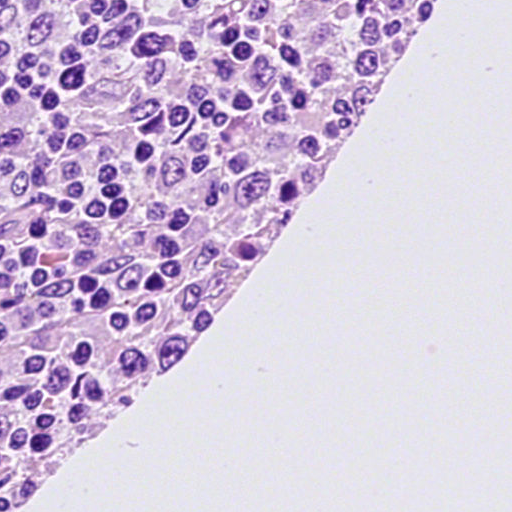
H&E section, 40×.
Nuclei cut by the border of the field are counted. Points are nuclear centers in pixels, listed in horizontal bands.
Nuclei:
(2, 1); (3, 47); (6, 15); (26, 61); (30, 4); (40, 28); (68, 54); (83, 17); (90, 34); (97, 7)
(115, 8); (121, 30); (150, 43); (168, 42); (187, 49); (189, 2); (228, 35); (241, 50); (251, 31); (257, 8)
(285, 30); (289, 54); (361, 4); (366, 62); (369, 30); (391, 27); (396, 3); (425, 9); (1, 77); (10, 95)
(23, 79); (35, 90); (43, 69); (49, 99); (59, 120); (72, 76); (113, 87); (144, 109); (151, 123); (155, 69)
(178, 115); (196, 93); (206, 108); (219, 118); (223, 68); (241, 101); (262, 70); (275, 96); (275, 114); (286, 81)
(298, 99); (321, 73); (341, 106); (344, 122); (362, 99); (6, 166); (10, 137); (19, 183); (37, 176); (56, 140)
(70, 170); (74, 189); (75, 140); (104, 152); (106, 173); (110, 190); (143, 151); (172, 171); (198, 141); (200, 162)
(224, 187); (238, 161); (251, 187); (288, 190); (308, 145); (331, 129); (1, 250); (7, 225); (29, 255); (37, 227)
(65, 205); (86, 233); (95, 208); (118, 207); (156, 210); (166, 245); (178, 218); (205, 254); (211, 198); (246, 249)
(3, 279); (7, 303); (9, 264); (19, 289); (25, 315); (39, 276); (45, 308); (52, 257); (56, 288); (58, 270)
(77, 304); (83, 256); (87, 283); (99, 298); (114, 263); (130, 276); (146, 312); (153, 281); (170, 268); (191, 296)
(216, 284); (2, 331); (33, 363); (57, 379); (82, 352); (118, 320); (132, 361); (172, 352); (202, 320); (14, 392)
(17, 438); (32, 399); (39, 442); (45, 419); (77, 412); (92, 389); (125, 400); (3, 503); (4, 479); (27, 488)
The field holds 130 nuclei.